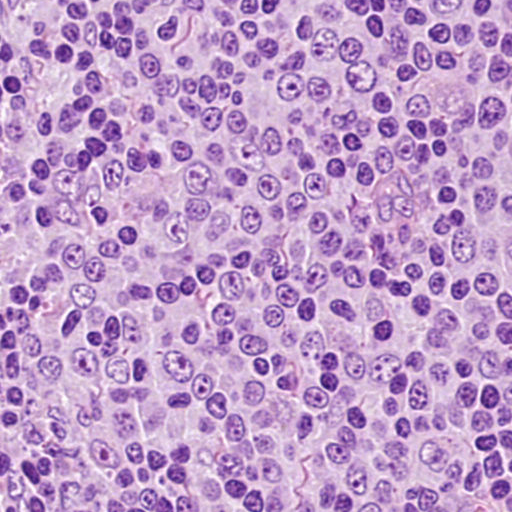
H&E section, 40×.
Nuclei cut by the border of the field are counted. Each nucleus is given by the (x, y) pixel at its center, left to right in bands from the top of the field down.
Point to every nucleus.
(5, 52); (12, 3); (38, 27); (39, 48); (64, 52); (70, 32); (76, 9); (83, 60); (90, 33); (104, 19)
(106, 39); (120, 8); (123, 46); (124, 25); (139, 4); (141, 37); (166, 1); (167, 28); (184, 62); (193, 3)
(223, 16); (229, 42); (230, 2); (248, 6); (248, 28); (250, 58); (266, 47); (268, 4); (294, 60); (318, 39)
(328, 12); (349, 49); (357, 6); (375, 25); (377, 4); (382, 59); (397, 4); (398, 42); (414, 16); (421, 56)
(439, 32); (444, 60); (446, 5); (462, 34); (476, 60); (481, 6); (487, 33); (506, 43); (11, 83); (17, 102)
(25, 68); (44, 123); (68, 119); (77, 87); (82, 102); (93, 82); (96, 118); (117, 107); (128, 79); (145, 114)
(148, 64); (165, 85); (188, 85); (189, 106); (206, 88); (210, 118); (222, 67); (223, 89); (236, 97); (236, 121)
(238, 76); (268, 73); (290, 86); (295, 116); (317, 88); (344, 120); (360, 75); (362, 127); (381, 102); (388, 126)
(405, 72); (417, 105); (437, 127); (464, 118); (472, 77); (490, 111); (497, 67); (14, 130); (16, 191); (36, 186)
(40, 168); (54, 152); (66, 181); (70, 159); (83, 159); (94, 145); (111, 131); (113, 173); (135, 159); (153, 158)
(180, 150); (196, 177); (215, 152); (236, 176); (246, 153); (269, 186); (270, 141); (290, 174); (295, 146); (306, 161)
(314, 185); (329, 143); (335, 168); (351, 142); (352, 159); (364, 174); (383, 159); (404, 147); (404, 185); (416, 128)
(422, 153); (439, 147); (441, 176); (455, 142); (463, 159); (465, 180); (481, 167); (499, 138); (5, 227); (43, 215)
(56, 245); (67, 212); (92, 194); (99, 213); (108, 247); (127, 234); (148, 251); (160, 210); (176, 227); (197, 209)
(218, 224); (249, 219); (272, 240); (276, 212); (295, 201); (297, 250); (318, 221); (330, 242); (354, 250); (362, 222)
(377, 240); (384, 207); (403, 205); (404, 232); (418, 245); (436, 254); (441, 225); (446, 194); (456, 216); (462, 244)
(484, 198); (488, 247); (506, 203); (9, 313); (18, 293); (33, 302); (37, 283); (52, 272); (81, 294); (83, 261)
(94, 316); (128, 262); (140, 291); (157, 312); (167, 292); (187, 284); (205, 274); (216, 259); (223, 314); (231, 284)
(241, 260); (257, 267); (269, 256); (272, 314); (279, 272); (286, 295); (296, 271); (306, 308); (315, 277); (336, 267)
(342, 309); (352, 276); (374, 309); (377, 278); (386, 259); (398, 287); (413, 270); (420, 304); (436, 282); (445, 318)
(460, 288); (485, 283); (504, 303); (1, 322); (7, 339); (12, 364); (21, 320); (31, 345); (50, 366); (71, 321)
(84, 360); (94, 337); (109, 347); (111, 327); (117, 369); (130, 328); (138, 369); (167, 338); (177, 365); (191, 332)
(224, 334); (243, 324); (252, 344); (260, 365); (277, 362); (287, 337); (288, 382); (312, 344); (328, 361); (328, 380)
(354, 364); (383, 329); (384, 367); (398, 382); (414, 360); (436, 337); (440, 372); (463, 367); (481, 330); (489, 364)
(504, 331); (507, 364); (9, 417); (14, 394); (30, 405); (31, 433); (57, 414); (57, 429); (83, 417); (95, 409)
(118, 394); (124, 423); (140, 392); (155, 418); (179, 399); (201, 386); (206, 424); (216, 405); (233, 426); (253, 391)
(261, 418); (263, 443); (304, 424); (315, 396); (331, 416); (343, 396); (346, 436); (355, 417); (389, 406); (402, 427)
(417, 394); (421, 423); (439, 421); (455, 416); (466, 394); (481, 420); (485, 441); (489, 396); (503, 414); (505, 437)
(508, 394); (3, 463); (10, 508); (15, 484); (30, 470); (35, 504); (43, 466); (46, 490); (52, 448); (68, 493)
(71, 451); (89, 491); (103, 453); (114, 506); (124, 476); (129, 496); (134, 452); (134, 509); (142, 474); (148, 498)
(155, 459); (164, 505); (175, 473); (180, 452); (186, 504); (211, 489); (232, 464); (235, 487); (246, 449); (251, 472)
(253, 501); (271, 470); (273, 503); (290, 451); (306, 507); (318, 459); (327, 494); (337, 452); (342, 502); (356, 477)
(370, 507); (379, 463); (383, 491); (395, 449); (398, 469); (409, 507); (411, 493); (426, 498); (433, 455); (445, 486)
(454, 471); (473, 477); (493, 465); (500, 488); (509, 465); (509, 503)
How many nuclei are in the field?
The field holds 336 nuclei.